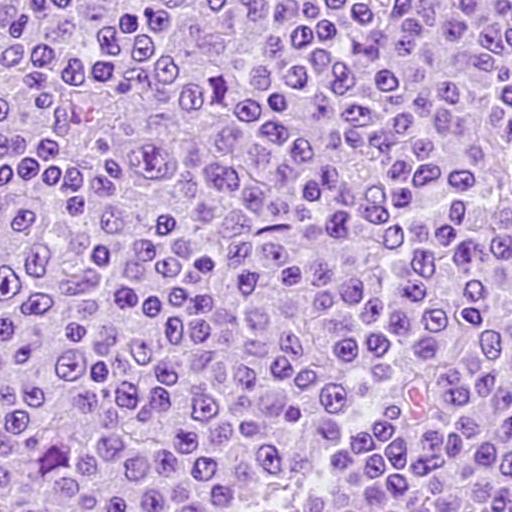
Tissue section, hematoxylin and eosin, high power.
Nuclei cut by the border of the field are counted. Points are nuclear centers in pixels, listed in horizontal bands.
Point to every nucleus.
(6, 13); (11, 54); (17, 25); (38, 4); (41, 54); (60, 2); (107, 39); (127, 22); (142, 47); (156, 18)
(215, 3); (257, 9); (272, 45); (285, 10); (301, 36); (310, 10); (319, 58); (325, 30); (334, 2); (360, 12)
(371, 52); (399, 7); (404, 45); (410, 26); (425, 11); (453, 28); (466, 4); (483, 61); (491, 38); (502, 5)
(508, 35); (2, 108); (35, 80); (43, 99); (60, 121); (73, 72); (102, 70); (123, 87); (135, 74); (165, 69)
(190, 96); (217, 87); (247, 110); (260, 77); (276, 101); (296, 76); (321, 106); (341, 78); (356, 114); (386, 80)
(394, 98); (401, 122); (421, 105); (442, 120); (448, 91); (495, 114); (502, 73); (507, 94); (3, 146); (5, 174)
(16, 145); (28, 168); (46, 148); (50, 174); (72, 179); (101, 144); (101, 184); (111, 167); (149, 160); (222, 176)
(224, 138); (259, 155); (273, 131); (283, 173); (300, 150); (311, 190); (327, 174); (333, 139); (352, 137); (381, 138)
(398, 169); (421, 148); (424, 174); (460, 178); (474, 152); (509, 129); (22, 219); (74, 204); (80, 241); (99, 254)
(111, 220); (144, 248); (164, 224); (180, 247); (204, 213); (234, 223); (238, 252); (252, 197); (272, 253); (273, 209)
(302, 212); (312, 232); (337, 224); (346, 197); (373, 213); (374, 194); (392, 236); (400, 196); (418, 231); (444, 234)
(456, 211); (469, 252); (501, 246); (505, 216); (7, 282); (36, 258); (36, 303); (80, 282); (86, 307); (124, 296)
(131, 269); (150, 305); (167, 266); (177, 295); (191, 278); (201, 302); (203, 263); (246, 281); (290, 275); (320, 272)
(322, 299); (351, 290); (370, 309); (413, 290); (422, 261); (434, 319); (470, 314); (472, 290); (5, 329); (22, 353)
(70, 364); (74, 331); (98, 371); (139, 350); (164, 372); (173, 329); (198, 330); (201, 360); (244, 375); (280, 367)
(290, 344); (304, 378); (341, 326); (345, 348); (377, 344); (381, 371); (399, 322); (425, 347); (449, 376); (489, 343)
(5, 444); (6, 395); (15, 421); (30, 441); (32, 394); (84, 401); (109, 417); (109, 446); (126, 395); (143, 414)
(158, 398); (184, 441); (203, 407); (220, 432); (247, 427); (291, 413); (328, 428); (332, 397); (361, 442); (382, 430)
(391, 411); (415, 396); (431, 439); (452, 444); (456, 395); (466, 426); (484, 384); (500, 398); (507, 428); (3, 476)
(53, 458); (65, 486); (86, 464); (87, 500); (116, 504); (135, 467); (152, 500); (164, 462); (179, 493); (192, 507)
(203, 468); (220, 494); (243, 471); (268, 457); (314, 504); (340, 458); (373, 494); (374, 465); (395, 483); (396, 452)
(426, 463); (434, 485); (481, 491); (484, 453); (500, 499); (506, 464)
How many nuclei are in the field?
The field holds 216 nuclei.